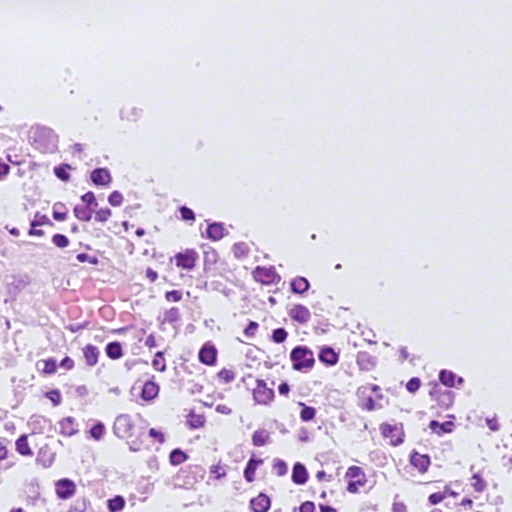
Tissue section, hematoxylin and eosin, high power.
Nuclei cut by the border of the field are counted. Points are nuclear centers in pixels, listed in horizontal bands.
The field holds 94 nuclei.
Nuclei:
(3, 168), (15, 154), (42, 138), (62, 170), (76, 146), (99, 176), (41, 221), (59, 210), (60, 239), (85, 207)
(102, 214), (116, 198), (139, 230), (186, 213), (215, 231), (239, 249), (17, 284), (68, 295), (73, 311), (86, 257)
(88, 288), (106, 294), (106, 312), (124, 290), (126, 317), (150, 273), (172, 314), (173, 295), (186, 258), (263, 274)
(299, 285), (300, 313), (49, 365), (66, 362), (90, 353), (113, 349), (150, 340), (158, 361), (208, 354), (226, 374)
(250, 328), (279, 334), (301, 357), (328, 354), (365, 360), (412, 383), (450, 378), (9, 427), (22, 445), (38, 423)
(54, 396), (67, 426), (94, 429), (123, 425), (149, 390), (157, 435), (195, 419), (223, 409), (260, 437), (262, 393)
(282, 388), (302, 434), (307, 413), (368, 395), (393, 432), (433, 386), (434, 425), (444, 398), (447, 426), (492, 423)
(2, 452), (31, 487), (45, 456), (64, 487), (115, 503), (145, 485), (153, 463), (177, 456), (189, 475), (217, 471)
(238, 452), (251, 467), (260, 503), (278, 467), (299, 473), (307, 506), (326, 508), (354, 478), (378, 457), (399, 507)
(419, 461), (436, 497), (465, 500), (477, 481)